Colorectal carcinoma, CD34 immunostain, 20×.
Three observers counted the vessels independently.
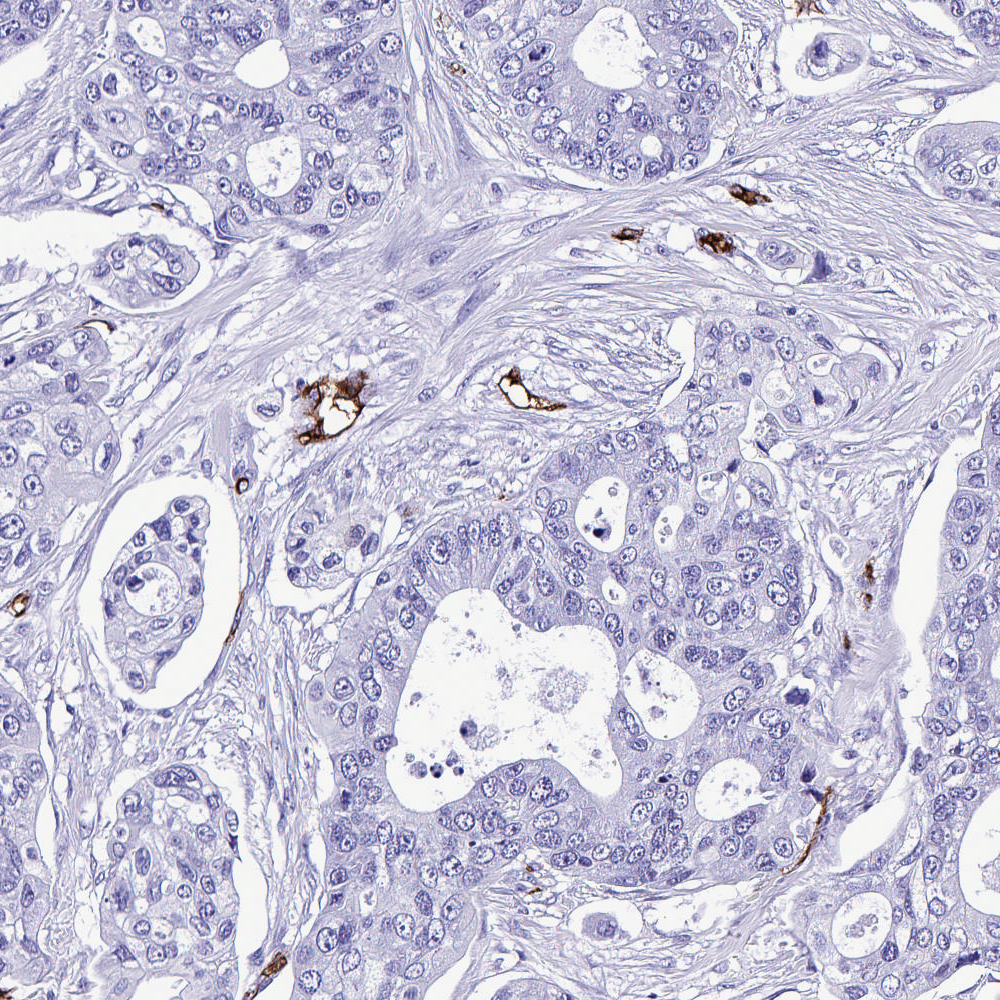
The field holds about 11 CD34-positive vessels, or roughly 40 per mm². The observers' counts ran from 8 to 14.